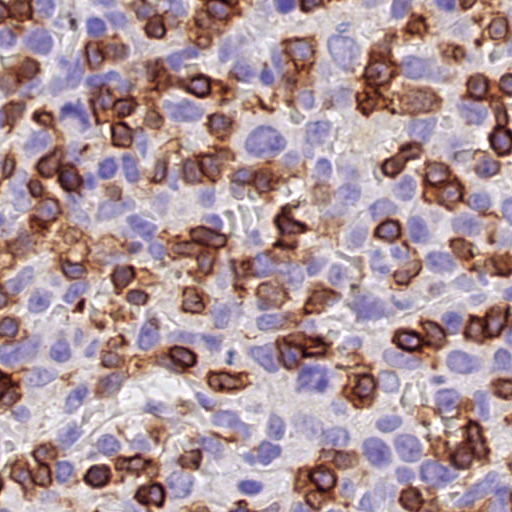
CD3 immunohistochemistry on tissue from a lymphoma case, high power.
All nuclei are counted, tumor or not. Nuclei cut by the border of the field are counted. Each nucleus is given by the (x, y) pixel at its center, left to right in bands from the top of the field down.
Positive:
(3, 11) (20, 9) (94, 55) (117, 50) (155, 26) (202, 20) (203, 40) (218, 8) (300, 49) (309, 4)
(416, 24) (454, 52) (466, 3) (497, 26) (12, 112) (27, 68) (45, 118) (106, 98) (123, 106) (153, 119)
(200, 86) (219, 124) (378, 72) (417, 101) (478, 86) (498, 111) (506, 84) (8, 166) (35, 187) (50, 162)
(69, 179) (113, 190) (121, 134) (159, 171) (192, 171) (216, 163) (241, 175) (263, 180) (400, 158) (437, 171)
(501, 140) (47, 209) (184, 247) (209, 232) (290, 224) (387, 229) (451, 194) (460, 248) (2, 300) (73, 269)
(122, 275) (136, 296) (192, 299) (205, 262) (272, 292) (318, 300) (407, 271) (496, 319) (501, 264) (8, 327)
(111, 359) (168, 363) (182, 354) (226, 381) (299, 339) (317, 349) (408, 340) (433, 330) (476, 328) (8, 397)
(364, 386) (424, 414) (440, 447) (477, 439) (503, 388) (22, 475) (41, 475) (45, 452) (97, 477) (133, 463)
(156, 493) (191, 459) (315, 500) (322, 478) (345, 458) (410, 499) (463, 457)
CD3-positive cells: 87 (41% of all counted)